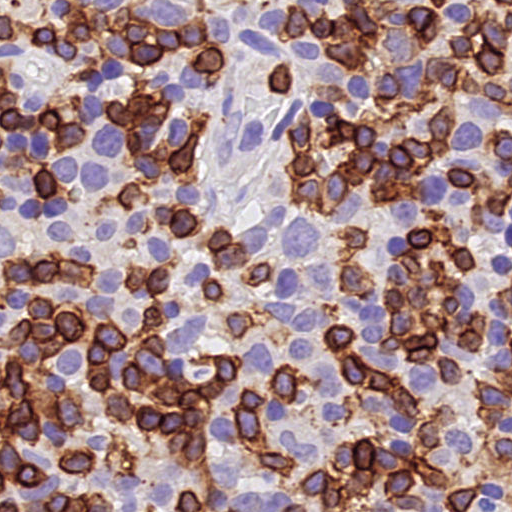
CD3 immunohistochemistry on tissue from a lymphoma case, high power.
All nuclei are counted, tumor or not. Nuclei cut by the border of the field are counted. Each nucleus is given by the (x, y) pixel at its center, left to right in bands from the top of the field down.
57% of the counted nuclei are positive (138 positive).
Positive:
(4, 26) (45, 35) (60, 7) (65, 49) (81, 32) (100, 21) (116, 45) (122, 17) (136, 33) (146, 53)
(168, 38) (191, 35) (209, 60) (297, 23) (322, 28) (343, 53) (360, 18) (419, 17) (429, 31) (460, 44)
(471, 27) (487, 61) (493, 35) (508, 21) (7, 100) (9, 119) (49, 119) (117, 113) (140, 103) (149, 123)
(279, 78) (387, 86) (434, 66) (440, 125) (449, 76) (494, 91) (44, 183) (68, 136) (132, 141) (182, 156)
(301, 135) (302, 165) (308, 189) (335, 186) (345, 129) (363, 137) (364, 161) (381, 173) (399, 155) (402, 174)
(416, 146) (460, 178) (504, 147) (128, 193) (163, 214) (182, 222) (218, 240) (355, 237) (419, 238) (19, 272)
(40, 308) (44, 271) (77, 272) (136, 277) (152, 316) (158, 280) (212, 289) (231, 256) (259, 274) (350, 278)
(394, 298) (396, 274) (410, 264) (417, 296) (437, 271) (449, 304) (462, 257) (462, 317) (14, 380) (20, 332)
(28, 352) (42, 331) (69, 325) (98, 353) (100, 382) (109, 336) (131, 377) (149, 362) (154, 343) (225, 368)
(236, 324) (283, 383) (338, 337) (352, 370) (380, 381) (390, 343) (399, 322) (419, 355) (420, 341) (448, 369)
(469, 338) (20, 413) (29, 430) (53, 433) (68, 412) (119, 406) (146, 416) (167, 395) (169, 422) (178, 440)
(189, 399) (192, 417) (195, 447) (246, 422) (250, 398) (407, 402) (428, 433) (493, 396) (503, 446) (7, 506)
(8, 456) (27, 474) (57, 503) (76, 461) (97, 508) (189, 503) (273, 460) (295, 508) (315, 482) (330, 497)
(342, 456) (355, 483) (363, 455) (385, 459) (398, 482) (407, 501) (426, 471) (461, 498)